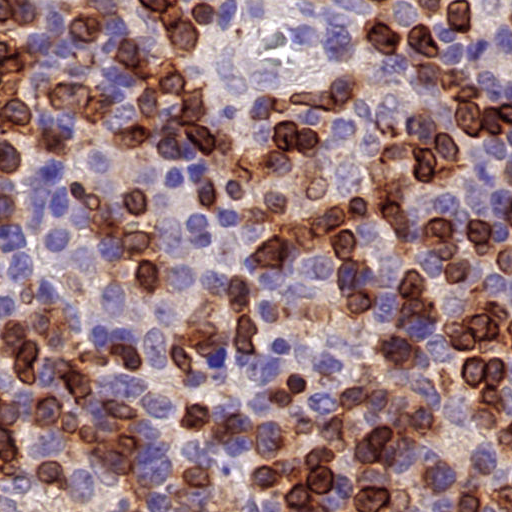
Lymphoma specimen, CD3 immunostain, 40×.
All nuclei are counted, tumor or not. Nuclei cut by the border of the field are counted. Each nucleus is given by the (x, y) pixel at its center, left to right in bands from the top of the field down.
Positive:
(2, 48), (5, 10), (24, 11), (84, 28), (103, 5), (127, 52), (157, 4), (170, 17), (184, 35), (202, 12)
(383, 37), (421, 40), (429, 3), (459, 15), (10, 64), (10, 86), (16, 112), (68, 96), (95, 108), (148, 102)
(172, 83), (192, 106), (261, 107), (281, 104), (314, 99), (342, 89), (421, 127), (428, 72), (459, 84), (468, 118)
(491, 120), (506, 111), (8, 157), (54, 144), (76, 190), (131, 137), (168, 148), (200, 137), (234, 190), (278, 163)
(285, 135), (308, 138), (316, 188), (394, 152), (423, 163), (446, 146), (5, 205), (91, 201), (101, 214), (135, 201)
(136, 240), (206, 193), (253, 214), (271, 252), (275, 200), (328, 220), (344, 244), (357, 205), (395, 218), (438, 227)
(444, 249), (478, 231), (481, 250), (508, 213), (26, 296), (146, 274), (238, 293), (346, 274), (358, 301), (410, 284)
(410, 308), (456, 271), (505, 260), (24, 354), (27, 375), (39, 322), (76, 383), (126, 355), (181, 358), (196, 332)
(212, 341), (245, 333), (296, 381), (397, 349), (451, 328), (464, 341), (474, 371), (486, 320), (494, 373), (6, 446)
(7, 413), (47, 410), (68, 423), (88, 433), (118, 408), (128, 442), (194, 417), (220, 433), (239, 422), (267, 439)
(280, 396), (304, 425), (333, 428), (352, 396), (377, 399), (381, 436), (422, 417), (483, 417), (492, 398), (9, 467)
(49, 471), (113, 460), (195, 477), (263, 477), (283, 466), (297, 497), (317, 456), (319, 479), (365, 452), (371, 498)
(376, 476), (388, 457), (399, 500), (469, 503), (503, 496)
51% of the counted nuclei are positive (125 positive).